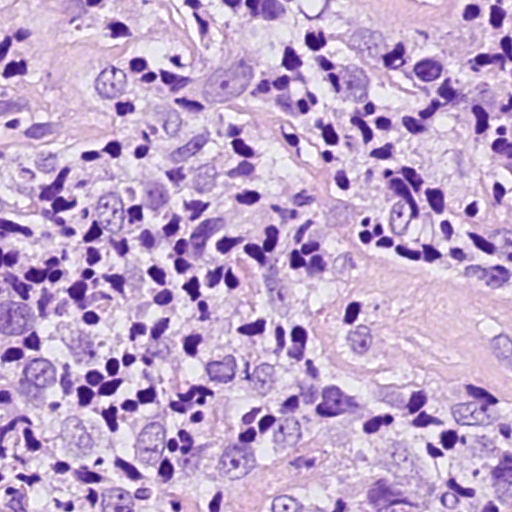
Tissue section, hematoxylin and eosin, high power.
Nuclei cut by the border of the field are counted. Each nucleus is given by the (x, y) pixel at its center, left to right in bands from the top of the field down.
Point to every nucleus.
(4, 46) (21, 34) (92, 1) (118, 29) (175, 59) (191, 2) (202, 25) (231, 2) (252, 4) (271, 8)
(290, 57) (312, 40) (321, 36) (325, 63) (368, 43) (394, 56) (471, 11) (482, 59) (496, 15) (507, 45)
(11, 105) (12, 123) (14, 68) (110, 82) (123, 107) (137, 64) (149, 77) (166, 76) (172, 122) (180, 84)
(190, 104) (227, 81) (260, 87) (280, 82) (284, 102) (302, 105) (311, 96) (334, 81) (354, 82) (362, 127)
(369, 107) (382, 122) (411, 123) (427, 69) (429, 108) (445, 90) (479, 118) (41, 128) (46, 161) (53, 186)
(89, 155) (113, 147) (141, 150) (175, 175) (191, 146) (203, 178) (233, 129) (240, 169) (241, 148) (290, 138)
(327, 155) (329, 134) (341, 179) (381, 150) (412, 176) (498, 191) (501, 130) (502, 146) (13, 226) (51, 215)
(62, 204) (66, 231) (92, 233) (92, 255) (111, 211) (119, 245) (134, 212) (146, 238) (155, 194) (171, 226)
(181, 246) (195, 207) (203, 234) (228, 243) (247, 197) (254, 251) (270, 237) (283, 211) (302, 230) (303, 197)
(310, 247) (365, 221) (365, 236) (377, 229) (384, 241) (399, 217) (403, 193) (408, 252) (430, 253) (434, 199)
(446, 229) (457, 253) (470, 209) (480, 241) (502, 241) (11, 257) (15, 317) (17, 284) (36, 274) (42, 302)
(53, 261) (54, 275) (60, 306) (77, 290) (87, 273) (90, 317) (94, 298) (114, 281) (157, 274) (163, 296)
(181, 265) (192, 287) (203, 310) (214, 275) (231, 279) (277, 292) (296, 258) (314, 266) (352, 311) (474, 270)
(496, 276) (12, 354) (31, 341) (40, 371) (66, 380) (76, 342) (93, 377) (111, 366) (129, 359) (136, 328)
(146, 359) (160, 327) (192, 342) (219, 371) (253, 326) (261, 378) (279, 335) (294, 351) (298, 335) (311, 368)
(359, 338) (502, 345) (4, 396) (9, 430) (30, 440) (53, 405) (75, 435) (84, 394) (109, 386) (110, 417)
(128, 404) (147, 394) (149, 445) (171, 444) (177, 406) (185, 439) (187, 394) (197, 415) (200, 398) (204, 390)
(248, 434) (251, 415) (265, 422) (285, 434) (290, 404) (308, 393) (335, 402) (372, 424) (387, 419) (416, 401)
(426, 419) (447, 438) (475, 414) (481, 393) (504, 430) (10, 490) (16, 504) (28, 477) (60, 467) (68, 505)
(87, 475) (92, 496) (116, 500) (127, 468) (142, 493) (165, 469) (175, 504) (191, 459) (215, 502) (235, 461)
(285, 504) (302, 462) (338, 506) (386, 495) (433, 449) (458, 487) (490, 507) (503, 477)
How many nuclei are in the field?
The field holds 208 nuclei.